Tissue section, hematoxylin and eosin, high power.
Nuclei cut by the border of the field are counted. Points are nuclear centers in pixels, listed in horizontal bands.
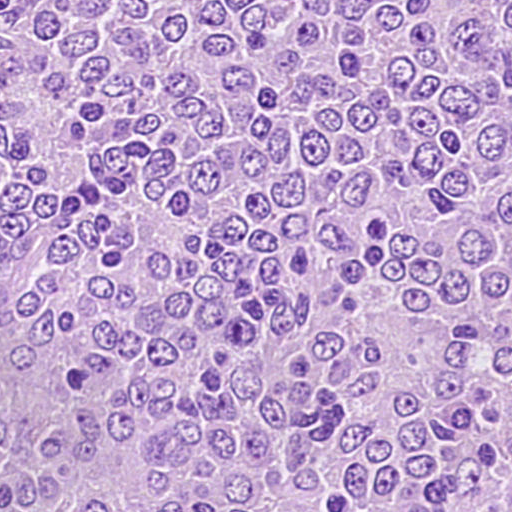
The field holds 209 nuclei.
Nuclei:
(3, 3), (4, 42), (7, 19), (37, 62), (45, 24), (62, 4), (78, 43), (90, 8), (127, 36), (133, 7)
(139, 51), (173, 27), (212, 13), (218, 44), (237, 4), (253, 17), (256, 40), (285, 61), (306, 33), (317, 5)
(352, 34), (353, 8), (389, 17), (417, 6), (422, 33), (425, 56), (465, 34), (508, 15), (9, 68), (9, 108)
(55, 81), (90, 110), (93, 67), (117, 85), (121, 126), (147, 81), (147, 123), (177, 83), (188, 107), (209, 124)
(236, 77), (241, 112), (260, 126), (267, 96), (301, 87), (325, 84), (329, 119), (349, 64), (361, 117), (379, 98)
(393, 114), (400, 71), (423, 120), (425, 88), (459, 100), (487, 89), (507, 76), (2, 142), (19, 149), (20, 133)
(36, 174), (77, 129), (96, 166), (114, 158), (114, 184), (136, 148), (154, 188), (158, 162), (168, 138), (204, 176)
(224, 157), (252, 161), (279, 144), (289, 190), (313, 147), (334, 175), (348, 149), (356, 188), (392, 169), (427, 160)
(449, 140), (454, 182), (491, 141), (13, 224), (14, 196), (22, 243), (45, 204), (60, 221), (61, 249), (69, 204)
(89, 192), (92, 230), (121, 237), (179, 202), (192, 243), (212, 248), (233, 228), (257, 204), (262, 241), (294, 225)
(334, 237), (372, 255), (376, 228), (402, 245), (432, 248), (439, 199), (474, 246), (505, 207), (27, 303), (47, 281)
(65, 319), (86, 306), (100, 286), (111, 257), (124, 296), (150, 316), (158, 265), (178, 303), (185, 267), (208, 286)
(210, 313), (227, 266), (242, 287), (253, 307), (269, 269), (270, 296), (282, 318), (298, 260), (301, 308), (330, 294)
(349, 303), (352, 269), (392, 269), (415, 299), (424, 270), (453, 287), (494, 283), (22, 356), (42, 328), (76, 377)
(97, 362), (104, 334), (129, 344), (161, 351), (187, 339), (211, 380), (219, 356), (240, 331), (245, 383), (299, 366)
(327, 345), (339, 371), (363, 383), (372, 353), (457, 353), (464, 331), (503, 359), (50, 446), (87, 424), (118, 397)
(120, 425), (138, 392), (160, 406), (162, 388), (186, 405), (188, 431), (207, 407), (223, 442), (225, 405), (257, 443)
(272, 411), (299, 390), (303, 418), (322, 431), (325, 396), (332, 414), (353, 437), (405, 403), (411, 435), (440, 430)
(448, 384), (460, 417), (481, 394), (490, 414), (5, 495), (25, 489), (47, 486), (63, 469), (84, 450), (94, 506)
(154, 451), (157, 479), (170, 506), (178, 455), (201, 507), (203, 468), (236, 510), (239, 488), (293, 453), (305, 478)
(334, 503), (356, 480), (377, 450), (385, 479), (420, 465), (435, 491), (448, 482), (466, 475), (486, 454)